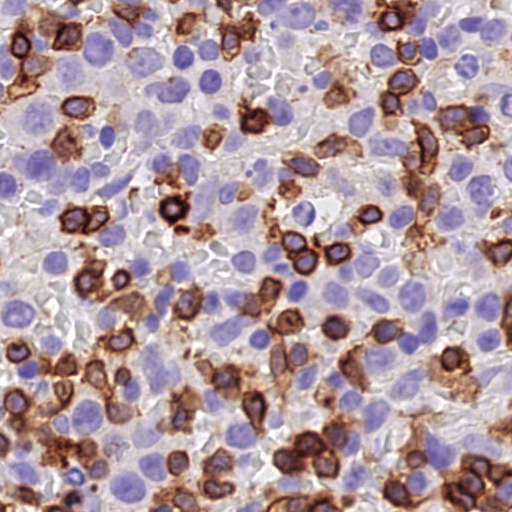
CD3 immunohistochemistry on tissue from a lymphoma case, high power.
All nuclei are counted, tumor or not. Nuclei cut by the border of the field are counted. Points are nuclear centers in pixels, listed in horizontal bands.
Positive:
(19, 45) (68, 37) (126, 11) (186, 23) (230, 40) (389, 20) (21, 87) (32, 66) (77, 107) (255, 121)
(334, 96) (390, 102) (402, 81) (452, 115) (63, 143) (213, 135) (288, 188) (303, 166) (331, 144) (411, 159)
(426, 143) (474, 134) (74, 218) (96, 219) (173, 208) (293, 242) (337, 251) (370, 215) (428, 200) (498, 251)
(87, 281) (119, 280) (128, 303) (189, 302) (251, 305) (269, 290) (305, 262) (507, 318) (17, 352) (65, 365)
(95, 374) (120, 340) (122, 375) (222, 378) (277, 359) (289, 321) (297, 353) (336, 327) (385, 330) (451, 358)
(2, 443) (14, 401) (17, 423) (63, 389) (86, 447) (119, 412) (179, 418) (253, 407) (309, 443) (334, 433)
(25, 495) (55, 509) (72, 497) (98, 469) (177, 461) (186, 501) (216, 488) (219, 461) (279, 504) (286, 460)
(324, 507) (326, 463) (396, 493) (414, 458) (459, 496) (471, 483) (479, 466) (498, 471)
Negative:
(14, 6) (40, 44) (97, 48) (120, 31) (143, 29) (143, 60) (182, 57) (207, 49) (251, 53) (265, 8)
(297, 15) (346, 8) (374, 29) (382, 56) (408, 49) (418, 23) (428, 48) (449, 37) (470, 23) (491, 29)
(1, 89) (7, 68) (37, 117) (69, 70) (146, 123) (152, 88) (174, 90) (209, 81) (220, 110) (279, 110)
(321, 79) (361, 121) (429, 101) (466, 65) (477, 114) (507, 104) (7, 185) (40, 165) (81, 178) (99, 168)
(106, 136) (113, 186) (160, 161) (185, 135) (188, 167) (228, 191) (233, 140) (259, 164) (283, 173) (387, 145)
(387, 184) (460, 166) (480, 188) (508, 168) (49, 206) (111, 235) (204, 200) (245, 217) (272, 253) (303, 212)
(341, 231) (401, 216) (449, 218) (507, 225) (18, 314) (54, 261) (105, 318) (141, 267) (162, 299) (179, 270)
(211, 301) (231, 297) (243, 260) (280, 268) (297, 291) (335, 294) (345, 271) (366, 264) (378, 302) (388, 275)
(412, 295) (455, 307) (488, 305) (27, 369) (50, 344) (149, 355) (152, 323) (165, 377) (229, 329) (259, 338)
(306, 377) (335, 379) (378, 358) (407, 342) (408, 383) (426, 326) (486, 375) (488, 339) (60, 423) (86, 416)
(132, 389) (145, 433) (211, 399) (240, 435) (274, 420) (349, 401) (350, 443) (374, 414) (483, 444) (23, 472)
(74, 476) (126, 486) (152, 465) (163, 508) (251, 507) (289, 485) (354, 476) (415, 480) (437, 450) (504, 491)
CD3-positive cells: 78 of 198 (39%)